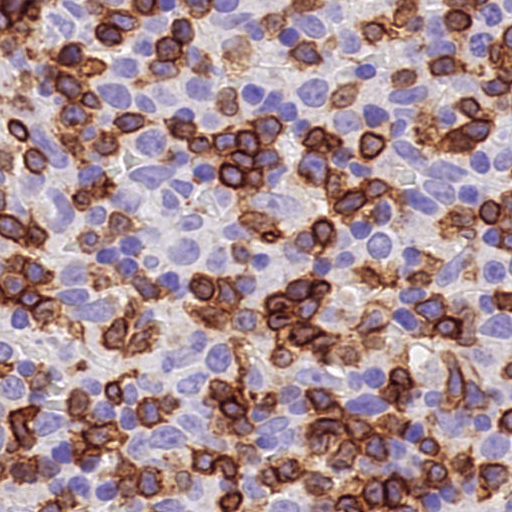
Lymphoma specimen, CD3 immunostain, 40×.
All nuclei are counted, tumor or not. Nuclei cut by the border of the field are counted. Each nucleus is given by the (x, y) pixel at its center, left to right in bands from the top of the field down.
Positive:
(3, 20) (15, 5) (32, 12) (68, 55) (107, 33) (123, 21) (145, 4) (167, 47) (182, 30) (197, 6)
(273, 22) (305, 53) (373, 31) (404, 13) (415, 23) (455, 19) (479, 1) (495, 52) (508, 36) (68, 85)
(72, 115) (91, 101) (92, 67) (129, 122) (226, 100) (344, 94) (402, 78) (442, 65) (469, 106) (495, 85)
(17, 130) (34, 161) (105, 144) (183, 129) (198, 143) (223, 140) (230, 175) (242, 158) (247, 141) (254, 177)
(265, 158) (267, 129) (313, 138) (314, 167) (333, 185) (341, 157) (370, 145) (376, 188) (459, 141) (477, 129)
(1, 198) (10, 225) (34, 236) (80, 200) (118, 223) (238, 251) (305, 239) (322, 231) (350, 201) (467, 232)
(489, 211) (12, 283) (30, 298) (34, 272) (46, 311) (146, 287) (202, 287) (224, 292) (277, 302) (297, 288)
(306, 307) (319, 287) (389, 277) (420, 277) (430, 310) (504, 299) (38, 381) (115, 333) (136, 342) (277, 321)
(280, 356) (311, 334) (370, 322) (400, 376) (447, 327) (455, 382) (509, 370) (21, 424) (77, 402) (96, 434)
(113, 391) (149, 411) (168, 402) (219, 390) (232, 408) (241, 426) (319, 398) (325, 426) (359, 428) (376, 445)
(428, 445) (507, 421) (48, 467) (50, 507) (147, 483) (182, 479) (203, 460) (227, 466) (231, 501) (247, 452)
(271, 479) (287, 469) (319, 480) (345, 453) (346, 504) (373, 493) (395, 491) (404, 509) (436, 472) (493, 474)
47% of the counted nuclei are positive (120 positive).